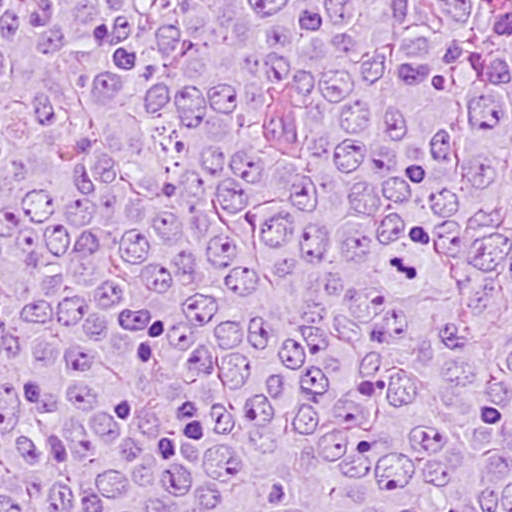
H&E section, 40×.
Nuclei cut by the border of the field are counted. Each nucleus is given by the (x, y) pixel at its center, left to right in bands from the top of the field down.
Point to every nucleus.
(8, 23), (36, 19), (46, 6), (50, 39), (100, 33), (114, 3), (118, 29), (123, 58), (166, 36), (265, 6)
(275, 35), (309, 20), (338, 10), (342, 41), (398, 9), (414, 45), (452, 53), (456, 8), (477, 62), (503, 24)
(42, 108), (104, 86), (146, 71), (155, 97), (189, 106), (221, 98), (276, 66), (276, 127), (290, 127), (303, 82)
(335, 85), (355, 117), (372, 68), (394, 124), (412, 72), (437, 81), (482, 111), (497, 71), (81, 179), (83, 144)
(103, 168), (168, 189), (190, 182), (213, 160), (247, 166), (319, 145), (348, 155), (383, 160), (395, 189), (414, 173)
(440, 145), (478, 170), (9, 216), (25, 239), (37, 205), (55, 239), (78, 211), (85, 243), (133, 246), (166, 225)
(220, 250), (230, 195), (250, 219), (277, 230), (303, 194), (313, 242), (354, 247), (363, 197), (389, 228), (418, 234)
(443, 202), (445, 235), (483, 219), (487, 251), (36, 311), (51, 283), (70, 309), (107, 294), (133, 318), (156, 277)
(183, 262), (199, 309), (242, 280), (283, 266), (311, 312), (332, 283), (356, 293), (377, 300), (402, 266), (475, 302)
(487, 285), (9, 344), (78, 358), (94, 325), (143, 351), (155, 328), (179, 335), (199, 361), (227, 334), (234, 370)
(258, 332), (291, 353), (313, 337), (313, 381), (346, 327), (369, 364), (376, 335), (395, 323), (450, 336), (458, 370)
(7, 413), (30, 390), (46, 404), (56, 447), (78, 442), (80, 396), (104, 425), (121, 408), (129, 447), (147, 422)
(166, 447), (185, 410), (192, 429), (220, 418), (257, 409), (274, 384), (305, 419), (331, 445), (350, 412), (362, 446)
(365, 388), (379, 384), (400, 389), (426, 438), (488, 414), (497, 393), (8, 504), (26, 449), (60, 497), (91, 502)
(111, 484), (142, 474), (157, 505), (176, 479), (188, 451), (208, 497), (220, 461), (275, 493), (354, 465), (392, 470)
(436, 472), (488, 500), (507, 497)
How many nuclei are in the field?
The field holds 153 nuclei.